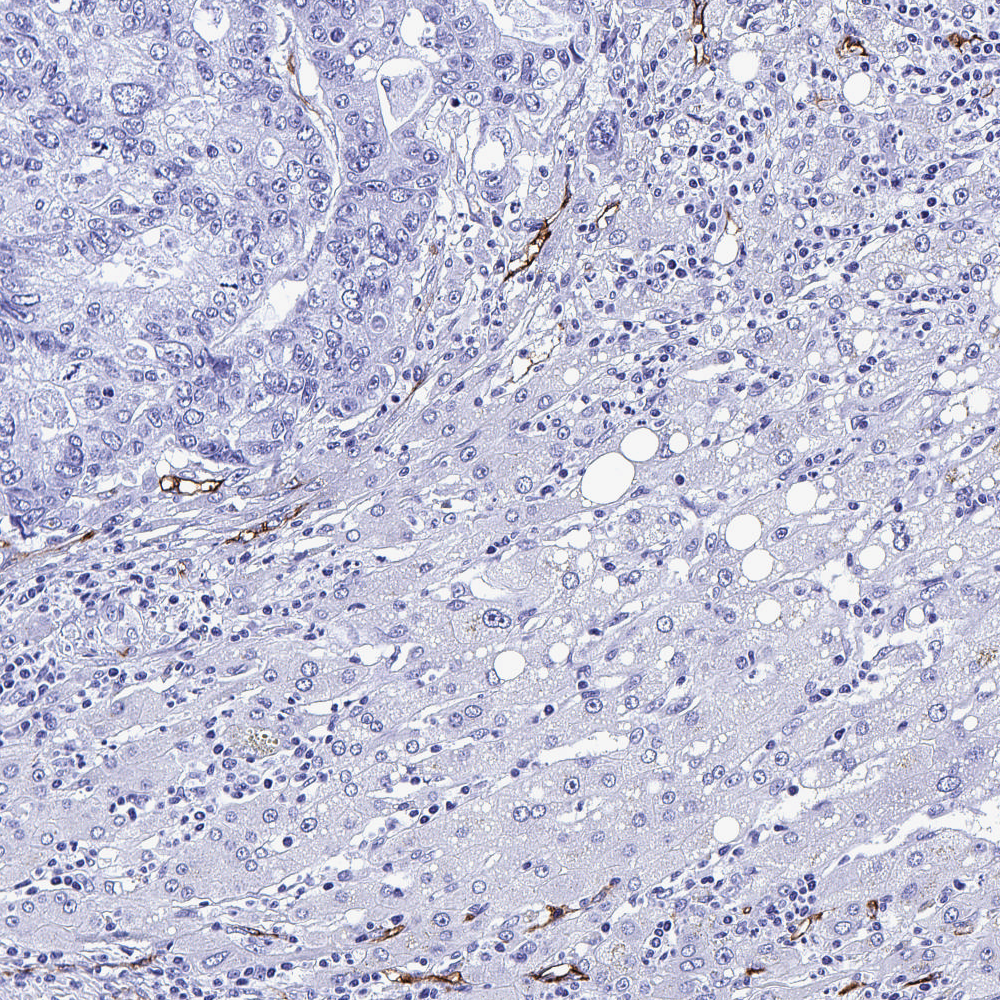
CD34 immunohistochemistry of colorectal cancer; the field is about 0.5 mm wide.
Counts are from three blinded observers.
Vessel count, median: 24
Range across observers: 20 to 25
Microvessel density: about 100 per mm²